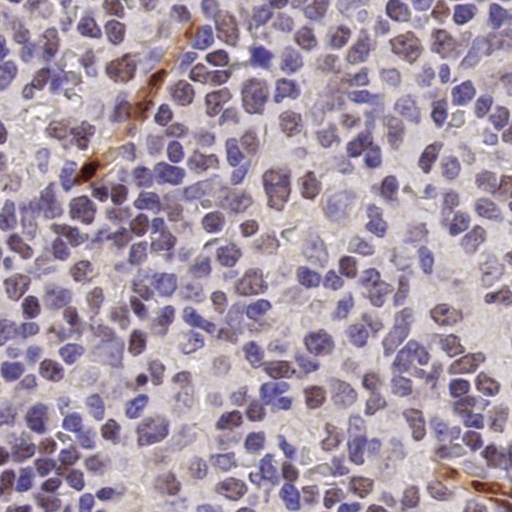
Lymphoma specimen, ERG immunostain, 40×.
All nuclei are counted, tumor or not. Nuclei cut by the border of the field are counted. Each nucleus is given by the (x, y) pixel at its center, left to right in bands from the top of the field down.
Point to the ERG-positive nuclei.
(21, 34), (50, 40), (64, 23), (87, 58), (88, 27), (113, 8), (114, 30), (147, 4), (179, 12), (191, 28)
(208, 7), (217, 58), (225, 27), (278, 3), (282, 23), (296, 3), (305, 37), (321, 5), (330, 63), (340, 37)
(348, 5), (359, 48), (361, 15), (381, 25), (398, 10), (406, 46), (420, 20), (440, 11), (441, 43), (494, 41)
(27, 91), (40, 78), (120, 111), (121, 68), (142, 110), (155, 77), (163, 115), (181, 92), (198, 72), (216, 77)
(216, 100), (228, 116), (253, 95), (285, 89), (291, 122), (317, 114), (349, 120), (360, 77), (391, 76), (407, 107)
(439, 111), (457, 119), (482, 105), (499, 117), (506, 82), (2, 133), (3, 161), (14, 182), (56, 129), (81, 134)
(87, 172), (121, 174), (128, 150), (154, 144), (174, 151), (176, 129), (198, 188), (201, 161), (204, 138), (249, 142)
(276, 185), (309, 185), (326, 137), (342, 164), (359, 143), (389, 187), (394, 132), (429, 155), (450, 167), (486, 179)
(488, 137), (504, 188), (507, 134), (19, 245), (28, 227), (29, 208), (49, 201), (59, 249), (68, 233), (82, 209)
(100, 193), (101, 234), (118, 193), (118, 214), (121, 237), (137, 252), (138, 224), (161, 235), (173, 211), (213, 221)
(228, 254), (232, 199), (248, 227), (266, 243), (315, 249), (339, 202), (360, 245), (373, 211), (415, 234), (447, 204)
(458, 222), (473, 239), (487, 209), (16, 285), (30, 307), (57, 297), (70, 315), (80, 269), (94, 298), (120, 315)
(137, 307), (142, 291), (162, 319), (192, 291), (201, 267), (219, 301), (250, 282), (348, 266), (369, 277), (379, 293)
(400, 290), (445, 314), (490, 270), (499, 296), (508, 257), (26, 382), (51, 369), (103, 332), (108, 352), (137, 342)
(141, 379), (155, 371), (182, 377), (192, 342), (220, 364), (227, 335), (277, 345), (278, 369), (319, 342), (370, 380)
(372, 321), (397, 330), (416, 372), (434, 374), (451, 345), (466, 363), (8, 413), (36, 417), (46, 445), (111, 430)
(151, 428), (182, 400), (182, 438), (228, 440), (229, 419), (239, 395), (255, 411), (314, 395), (331, 437), (341, 392)
(356, 439), (374, 403), (401, 385), (415, 422), (458, 387), (464, 406), (472, 438), (482, 402), (486, 384), (496, 417)
(3, 456), (6, 482), (18, 508), (23, 451), (44, 465), (47, 501), (50, 484), (68, 454), (71, 476), (93, 464)
(166, 483), (198, 469), (221, 461), (231, 487), (244, 509), (253, 477), (289, 472), (310, 493), (332, 496), (360, 486)
(374, 508), (387, 498), (388, 467), (411, 495), (437, 490), (441, 451), (446, 472), (474, 506), (486, 486), (492, 456)
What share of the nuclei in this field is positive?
74% (210 positive).